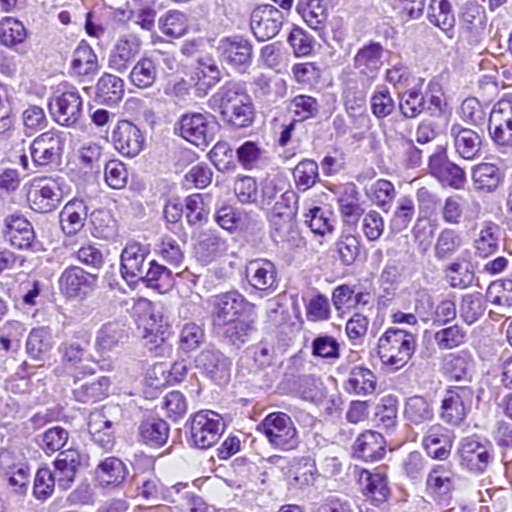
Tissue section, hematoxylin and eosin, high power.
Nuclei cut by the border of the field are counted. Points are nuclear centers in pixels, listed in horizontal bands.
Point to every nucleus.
(6, 4) (11, 31) (64, 16) (82, 58) (90, 3) (92, 26) (123, 13) (123, 53) (145, 18) (174, 23)
(236, 49) (265, 22) (276, 56) (282, 2) (299, 42) (315, 13) (368, 53) (414, 7) (442, 13) (476, 15)
(495, 3) (4, 110) (34, 116) (64, 106) (100, 116) (109, 91) (143, 73) (205, 76) (238, 107) (302, 107)
(306, 71) (382, 104) (398, 74) (412, 102) (434, 100) (472, 109) (487, 64) (501, 122) (8, 180) (23, 161)
(45, 148) (89, 153) (115, 174) (127, 138) (194, 128) (199, 176) (221, 156) (246, 189) (248, 154) (286, 134)
(305, 173) (332, 163) (382, 191) (425, 131) (446, 169) (467, 143) (484, 175) (19, 231) (44, 193) (74, 216)
(104, 223) (168, 248) (172, 210) (193, 207) (207, 248) (225, 217) (286, 207) (320, 219) (347, 247) (350, 204)
(372, 224) (404, 209) (446, 242) (452, 210) (487, 240) (2, 307) (6, 258) (31, 294) (80, 282) (90, 256)
(132, 257) (158, 277) (189, 274) (228, 309) (260, 273) (318, 306) (341, 295) (361, 299) (388, 286) (403, 318)
(444, 313) (459, 274) (472, 306) (494, 315) (495, 265) (499, 292) (11, 336) (35, 345) (71, 352) (106, 337)
(106, 364) (155, 330) (156, 376) (178, 370) (191, 337) (207, 363) (237, 335) (263, 354) (325, 347) (357, 325)
(362, 380) (395, 347) (449, 337) (453, 366) (507, 373) (509, 334) (55, 437) (93, 390) (104, 424) (154, 429)
(174, 405) (206, 428) (228, 447) (263, 406) (278, 428) (334, 404) (357, 411) (369, 445) (386, 410) (402, 437)
(415, 409) (438, 446) (451, 407) (508, 405) (18, 478) (42, 484) (66, 466) (109, 471) (132, 487) (149, 489)
(151, 508) (192, 502) (200, 480) (289, 508) (305, 472) (334, 505) (374, 485) (382, 467) (399, 493) (439, 481)
(473, 456) (481, 496) (493, 490) (508, 471)
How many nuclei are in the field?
The field holds 154 nuclei.